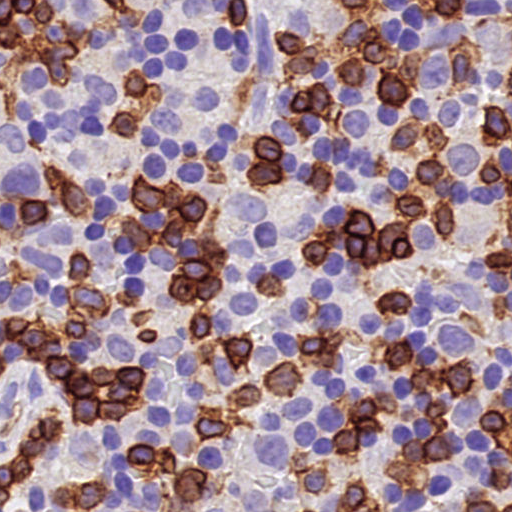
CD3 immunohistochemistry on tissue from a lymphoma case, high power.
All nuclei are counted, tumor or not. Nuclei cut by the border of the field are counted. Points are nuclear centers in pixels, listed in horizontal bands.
36% of the counted nuclei are positive (100 of 275).
Positive:
(5, 8) (23, 26) (24, 4) (43, 12) (63, 52) (237, 11) (288, 43) (353, 32) (354, 2) (373, 51)
(447, 6) (57, 72) (124, 124) (135, 85) (299, 65) (300, 100) (319, 98) (350, 70) (391, 89) (410, 65)
(458, 68) (494, 121) (52, 176) (264, 173) (267, 148) (320, 178) (402, 137) (429, 171) (434, 136) (441, 187)
(489, 174) (32, 210) (73, 198) (136, 234) (146, 195) (173, 232) (188, 248) (193, 209) (314, 251) (353, 245)
(359, 223) (370, 251) (390, 233) (399, 247) (410, 204) (443, 219) (78, 264) (88, 297) (141, 317) (182, 287)
(195, 268) (208, 288) (269, 285) (394, 301) (498, 259) (16, 325) (34, 338) (52, 347) (58, 366) (74, 327)
(102, 375) (130, 377) (146, 335) (200, 323) (238, 345) (283, 378) (313, 345) (397, 353) (420, 376) (458, 378)
(31, 447) (35, 431) (49, 428) (79, 384) (84, 409) (111, 409) (119, 393) (210, 426) (246, 393) (347, 441)
(362, 409) (368, 424) (385, 402) (436, 410) (491, 420) (2, 494) (4, 475) (20, 467) (60, 496) (91, 493)
(142, 454) (168, 463) (190, 484) (314, 481) (354, 495) (412, 450) (437, 449) (480, 506) (500, 478) (508, 508)
Negative:
(2, 58) (53, 33) (96, 38) (131, 36) (136, 52) (152, 21) (155, 43) (174, 59) (185, 38) (192, 6)
(219, 4) (222, 38) (240, 41) (263, 45) (298, 23) (390, 29) (394, 3) (407, 39) (413, 16) (482, 6)
(23, 110) (33, 79) (50, 119) (53, 99) (68, 119) (75, 74) (89, 107) (91, 126) (99, 88) (153, 66)
(164, 119) (205, 98) (239, 64) (258, 101) (282, 99) (310, 124) (320, 69) (349, 96) (354, 123) (387, 114)
(417, 107) (433, 71) (448, 112) (468, 98) (474, 77) (491, 78) (11, 136) (21, 179) (36, 131) (93, 185)
(120, 191) (149, 135) (153, 165) (168, 148) (189, 149) (190, 171) (216, 150) (226, 131) (240, 161) (283, 132)
(288, 161) (303, 171) (321, 147) (339, 149) (343, 181) (355, 159) (367, 169) (397, 178) (462, 159) (497, 189)
(505, 158) (6, 214) (55, 234) (93, 230) (103, 207) (123, 244) (152, 219) (240, 247) (253, 208) (265, 234)
(303, 228) (333, 215) (380, 193) (422, 237) (457, 192) (481, 194) (2, 266) (4, 289) (21, 297) (40, 258)
(41, 284) (57, 295) (117, 317) (132, 286) (134, 262) (160, 258) (231, 273) (242, 302) (255, 271) (282, 268)
(299, 309) (320, 287) (328, 315) (333, 264) (419, 315) (422, 297) (446, 303) (465, 295) (474, 269) (497, 281)
(508, 300) (1, 332) (11, 351) (78, 351) (91, 338) (120, 347) (147, 359) (167, 346) (185, 364) (220, 320)
(222, 370) (264, 355) (284, 342) (321, 375) (365, 373) (369, 322) (394, 330) (416, 339) (424, 356) (454, 339)
(492, 374) (502, 355) (2, 445) (4, 410) (10, 391) (34, 384) (110, 436) (148, 436) (153, 389) (158, 414)
(181, 441) (184, 412) (195, 390) (270, 421) (296, 408) (304, 433) (323, 445) (329, 417) (333, 387) (368, 438)
(401, 387) (401, 434) (421, 400) (421, 427) (455, 442) (466, 411) (477, 441) (506, 398) (35, 497) (113, 498)
(118, 460) (123, 482) (135, 500) (151, 495) (209, 457) (234, 488) (253, 500) (271, 450) (283, 491) (392, 492)
(410, 501) (438, 484) (471, 463) (485, 476) (494, 458)